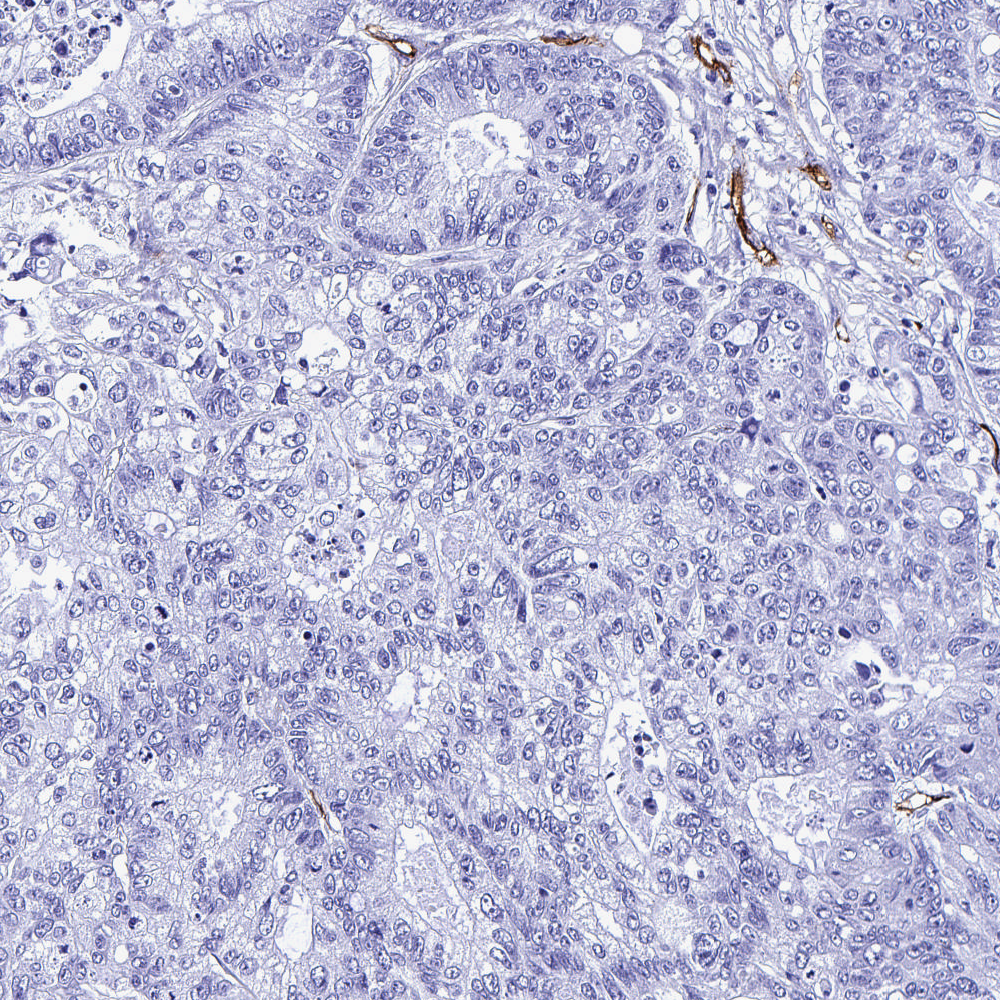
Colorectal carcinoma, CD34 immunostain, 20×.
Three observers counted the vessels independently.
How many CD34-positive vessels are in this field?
About 12 (median of the three counts; range 10 to 12).